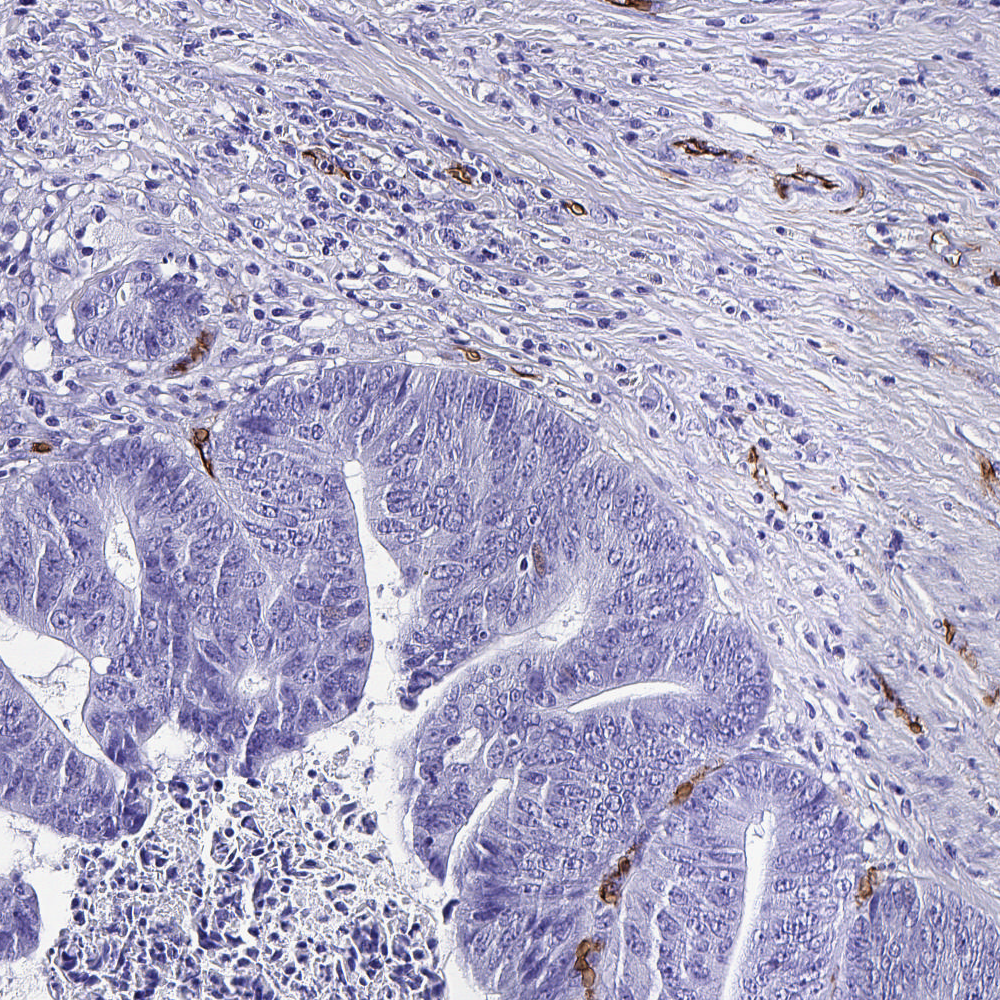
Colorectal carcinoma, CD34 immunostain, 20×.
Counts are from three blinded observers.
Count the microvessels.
About 19 (median of the three counts; range 10 to 20).